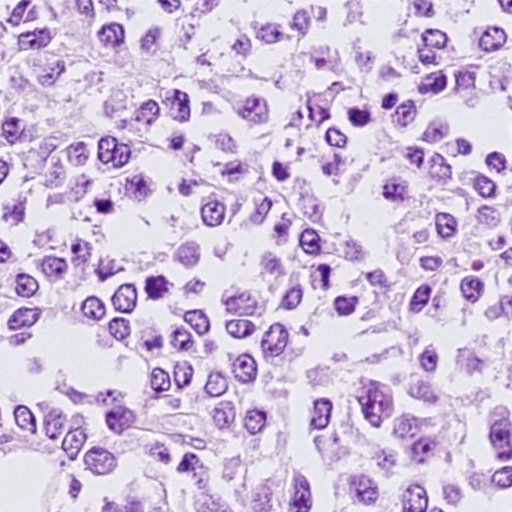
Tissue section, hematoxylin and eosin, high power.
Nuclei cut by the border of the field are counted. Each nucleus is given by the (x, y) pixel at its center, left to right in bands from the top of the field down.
The field holds 119 nuclei.
Nuclei:
(18, 12), (31, 14), (33, 38), (84, 6), (109, 3), (111, 34), (149, 38), (169, 4), (242, 44), (271, 32)
(301, 21), (318, 12), (320, 62), (365, 60), (424, 8), (426, 56), (434, 38), (492, 38), (505, 4), (50, 73)
(146, 111), (177, 104), (254, 108), (323, 102), (359, 115), (389, 99), (405, 112), (432, 82), (464, 78), (3, 170)
(12, 129), (54, 174), (77, 153), (80, 186), (106, 148), (121, 155), (139, 186), (177, 141), (184, 188), (234, 169)
(279, 171), (332, 165), (335, 137), (395, 187), (414, 155), (435, 131), (439, 167), (463, 145), (483, 185), (496, 160)
(4, 251), (18, 208), (81, 251), (103, 204), (188, 254), (213, 212), (261, 210), (281, 233), (309, 240), (311, 207)
(351, 249), (445, 224), (487, 216), (496, 243), (507, 255), (23, 317), (25, 285), (53, 264), (93, 307), (108, 268)
(124, 298), (156, 286), (195, 285), (241, 304), (272, 264), (293, 297), (325, 273), (346, 304), (377, 277), (420, 297)
(430, 262), (472, 287), (476, 264), (19, 337), (119, 327), (154, 342), (159, 380), (181, 339), (182, 373), (197, 321)
(216, 383), (240, 327), (244, 368), (274, 339), (429, 359), (24, 418), (55, 423), (73, 442), (109, 396), (118, 418)
(224, 414), (254, 420), (321, 413), (374, 401), (406, 425), (422, 392), (501, 437), (74, 488), (99, 460), (160, 452)
(187, 463), (301, 494), (364, 489), (384, 460), (415, 499), (422, 448), (435, 509), (451, 493), (503, 476)